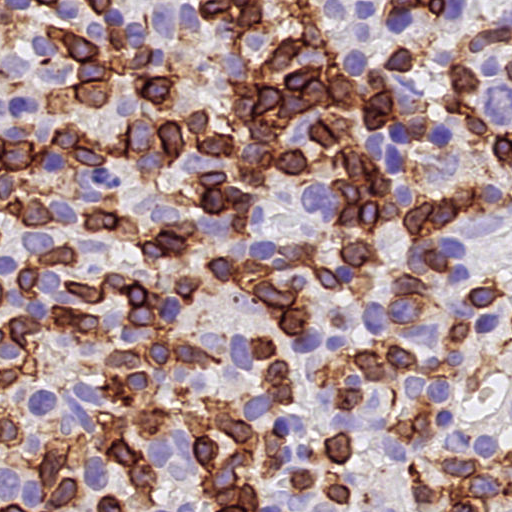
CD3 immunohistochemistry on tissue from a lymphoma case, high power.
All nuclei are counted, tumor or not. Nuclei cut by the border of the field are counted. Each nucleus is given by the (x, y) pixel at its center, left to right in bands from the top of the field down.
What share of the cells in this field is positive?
52% (111 positive).
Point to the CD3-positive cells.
(46, 0) (78, 46) (99, 4) (116, 38) (140, 58) (215, 5) (239, 1) (249, 15) (282, 54) (311, 34)
(399, 60) (403, 1) (435, 6) (488, 38) (89, 70) (89, 94) (156, 89) (196, 122) (243, 105) (267, 99)
(292, 105) (300, 77) (316, 90) (338, 90) (372, 119) (375, 79) (381, 101) (417, 127) (465, 77) (475, 124)
(509, 69) (5, 186) (13, 157) (67, 139) (87, 157) (139, 136) (150, 160) (170, 137) (216, 144) (252, 153)
(259, 130) (292, 161) (321, 134) (348, 191) (354, 164) (380, 186) (503, 148) (36, 214) (57, 255) (100, 220)
(152, 250) (170, 241) (212, 201) (239, 198) (345, 215) (355, 254) (368, 212) (389, 210) (417, 217) (441, 216)
(26, 278) (61, 315) (84, 291) (115, 280) (136, 294) (141, 315) (185, 284) (220, 268) (271, 293) (327, 278)
(407, 285) (436, 260) (484, 295) (1, 335) (7, 377) (22, 328) (87, 323) (122, 358) (136, 381) (158, 352)
(184, 353) (261, 347) (276, 372) (292, 320) (369, 364) (399, 356) (459, 331) (7, 430) (232, 427) (272, 442)
(283, 391) (338, 447) (404, 428) (421, 422) (12, 508) (50, 467) (63, 491) (109, 505) (122, 451) (138, 477)
(204, 449) (225, 496) (226, 473) (231, 508) (248, 497) (301, 479) (338, 493) (424, 493) (458, 466) (459, 507)
(483, 485)